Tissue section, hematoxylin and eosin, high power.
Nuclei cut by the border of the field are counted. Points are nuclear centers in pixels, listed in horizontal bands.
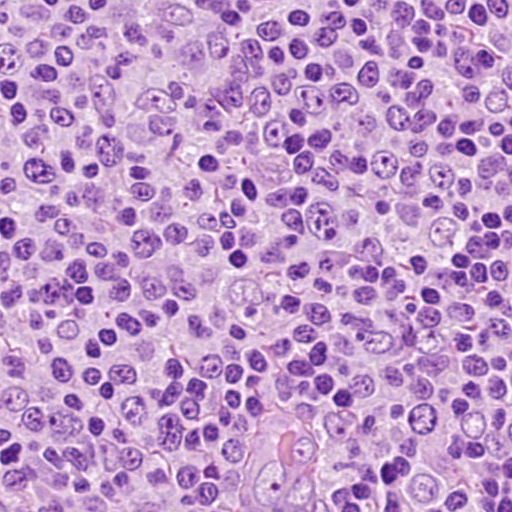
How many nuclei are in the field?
The field holds 331 nuclei.
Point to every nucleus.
(2, 2) (3, 17) (9, 58) (16, 30) (34, 12) (36, 47) (50, 1) (60, 30) (63, 55) (75, 14)
(83, 41) (96, 3) (96, 31) (130, 33) (156, 50) (178, 15) (192, 50) (210, 5) (217, 44) (230, 17)
(243, 5) (251, 50) (268, 30) (276, 54) (298, 17) (298, 48) (326, 36) (335, 19) (342, 58) (350, 2)
(358, 26) (370, 45) (394, 37) (396, 51) (402, 13) (415, 61) (420, 26) (422, 43) (431, 9) (440, 29)
(440, 48) (455, 6) (455, 36) (464, 61) (477, 14) (484, 58) (498, 7) (500, 42) (7, 88) (18, 111)
(39, 112) (43, 73) (51, 95) (61, 116) (74, 80) (80, 100) (101, 93) (109, 119) (119, 64) (156, 100)
(161, 124) (175, 90) (190, 101) (208, 105) (212, 124) (220, 98) (233, 93) (238, 68) (259, 102) (280, 83)
(292, 72) (297, 117) (310, 99) (313, 71) (329, 70) (336, 125) (344, 92) (367, 122) (368, 73) (383, 95)
(397, 117) (400, 77) (413, 100) (422, 120) (423, 88) (447, 125) (470, 93) (471, 125) (496, 100) (506, 76)
(4, 165) (7, 185) (35, 135) (38, 170) (54, 189) (66, 160) (83, 143) (86, 130) (90, 169) (108, 149)
(135, 156) (139, 172) (142, 191) (176, 140) (192, 189) (208, 163) (228, 140) (229, 181) (248, 188) (251, 137)
(274, 132) (293, 143) (303, 161) (319, 139) (324, 178) (338, 160) (358, 164) (383, 164) (410, 173) (417, 147)
(441, 175) (444, 147) (463, 185) (465, 146) (485, 184) (493, 166) (495, 128) (501, 187) (507, 144) (7, 227)
(23, 248) (46, 212) (53, 250) (62, 225) (72, 197) (76, 239) (93, 196) (96, 249) (128, 215) (145, 242)
(159, 211) (165, 193) (174, 233) (203, 244) (206, 220) (226, 219) (227, 239) (237, 208) (245, 237) (272, 254)
(286, 196) (290, 240) (292, 219) (321, 220) (350, 218) (367, 249) (381, 206) (407, 212) (432, 202) (442, 231)
(460, 210) (475, 226) (482, 245) (491, 219) (506, 238) (507, 213) (3, 264) (11, 296) (33, 294) (35, 319)
(49, 313) (57, 291) (77, 270) (78, 311) (84, 294) (106, 270) (106, 314) (120, 257) (120, 290) (148, 317)
(153, 287) (169, 306) (179, 283) (217, 316) (237, 258) (245, 291) (248, 311) (269, 297) (289, 303) (297, 270)
(316, 312) (322, 285) (325, 263) (340, 289) (354, 270) (364, 294) (369, 272) (388, 273) (395, 289) (410, 306)
(418, 263) (428, 317) (430, 295) (442, 277) (459, 260) (459, 277) (460, 311) (478, 271) (493, 299) (498, 269)
(507, 308) (14, 365) (44, 344) (61, 369) (67, 329) (91, 374) (92, 347) (107, 336) (121, 374) (128, 323)
(145, 349) (172, 368) (197, 326) (210, 365) (229, 351) (232, 372) (236, 332) (251, 380) (256, 359) (282, 346)
(300, 368) (304, 333) (317, 353) (323, 382) (339, 364) (343, 343) (357, 323) (378, 341) (393, 376) (408, 335)
(408, 369) (429, 341) (432, 364) (462, 340) (474, 364) (483, 336) (497, 361) (499, 326) (4, 435) (15, 397)
(33, 418) (33, 445) (45, 393) (64, 422) (72, 401) (95, 425) (106, 389) (118, 434) (133, 410) (154, 393)
(169, 431) (171, 392) (189, 407) (191, 439) (196, 387) (210, 431) (224, 415) (232, 397) (240, 422) (254, 406)
(283, 386) (286, 446) (301, 386) (305, 410) (338, 422) (342, 398) (352, 447) (361, 385) (368, 423) (396, 410)
(408, 446) (422, 388) (422, 418) (443, 394) (455, 445) (459, 405) (471, 389) (474, 424) (495, 386) (496, 443)
(498, 418) (509, 431) (2, 507) (10, 453) (14, 478) (29, 472) (51, 507) (52, 457) (60, 478) (74, 458)
(80, 484) (94, 503) (107, 488) (109, 454) (120, 478) (130, 457) (155, 476) (186, 499) (187, 475) (206, 492)
(211, 471) (230, 479) (233, 449) (269, 482) (300, 491) (303, 450) (319, 505) (340, 495) (350, 507) (361, 489)
(367, 472) (388, 474) (391, 502) (424, 488) (434, 509) (455, 500) (474, 449) (487, 503) (489, 485) (504, 505)
(507, 467)